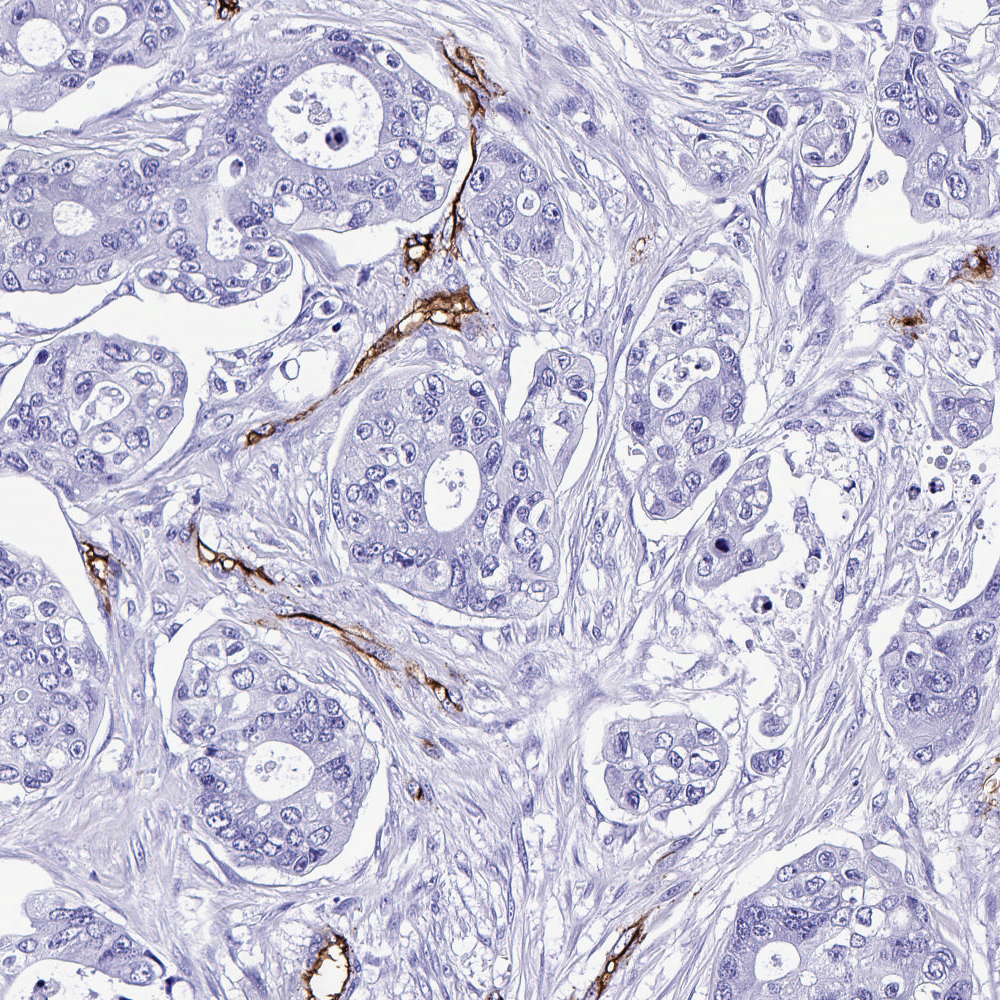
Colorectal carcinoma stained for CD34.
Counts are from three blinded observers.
The field holds about 14 CD34-positive vessels, or roughly 60 per mm². The observers' counts ran from 11 to 16.